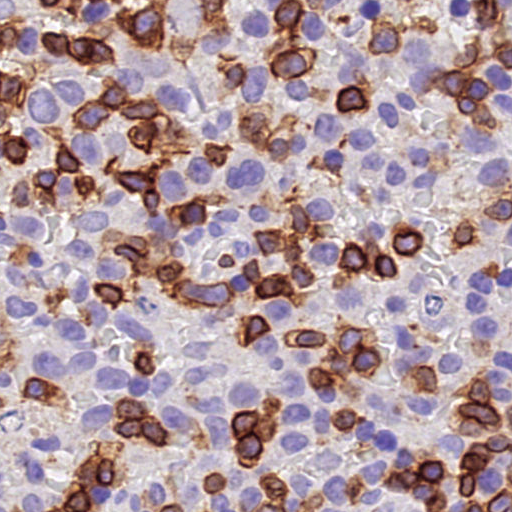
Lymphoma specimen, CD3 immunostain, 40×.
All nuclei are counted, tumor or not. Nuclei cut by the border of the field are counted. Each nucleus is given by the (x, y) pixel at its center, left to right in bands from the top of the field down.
Positive:
(48, 2); (55, 43); (81, 48); (102, 50); (145, 22); (287, 12); (384, 40); (465, 56); (506, 57); (1, 115)
(10, 87); (94, 115); (114, 95); (139, 110); (233, 76); (256, 121); (288, 64); (350, 99); (454, 83); (467, 105)
(476, 88); (15, 152); (47, 179); (66, 160); (133, 180); (142, 134); (216, 154); (277, 148); (21, 193); (126, 252)
(136, 241); (151, 200); (193, 213); (266, 241); (299, 218); (407, 243); (462, 233); (500, 209); (109, 293); (165, 272)
(205, 292); (226, 260); (251, 272); (271, 287); (302, 275); (352, 258); (384, 266); (144, 363); (255, 327); (311, 338)
(318, 376); (349, 340); (365, 360); (426, 378); (36, 387); (130, 407); (130, 427); (153, 432); (243, 421); (249, 445)
(344, 418); (470, 429); (478, 412); (480, 393); (497, 443); (77, 502); (105, 471); (171, 508); (213, 482); (267, 508)
(272, 487); (406, 477); (422, 492); (431, 470); (467, 484); (472, 460); (475, 508); (500, 502)
Negative:
(5, 8); (26, 40); (95, 11); (215, 41); (256, 24); (273, 4); (312, 27); (369, 9); (459, 6); (42, 105)
(69, 92); (128, 79); (172, 97); (224, 120); (254, 82); (297, 89); (328, 127); (388, 113); (405, 101); (424, 78)
(497, 77); (503, 102); (31, 136); (62, 187); (86, 147); (172, 185); (200, 169); (209, 131); (234, 178); (251, 171)
(296, 143); (332, 158); (360, 139); (373, 162); (394, 172); (418, 156); (425, 179); (475, 139); (493, 172); (2, 222)
(29, 227); (52, 226); (79, 249); (91, 220); (113, 196); (162, 226); (176, 249); (192, 237); (214, 229); (228, 214)
(241, 248); (256, 212); (319, 208); (324, 253); (423, 198); (15, 276); (18, 306); (34, 259); (54, 275); (79, 290)
(96, 313); (110, 269); (238, 282); (277, 309); (348, 297); (393, 303); (433, 304); (475, 303); (480, 282); (504, 277)
(4, 379); (48, 364); (70, 328); (81, 361); (112, 377); (132, 327); (161, 382); (194, 375); (196, 349); (266, 344)
(277, 363); (303, 356); (403, 337); (419, 353); (448, 362); (483, 327); (494, 376); (503, 359); (46, 443); (97, 416)
(139, 385); (173, 416); (209, 403); (216, 429); (244, 394); (292, 384); (293, 442); (295, 413); (321, 420); (326, 393)
(364, 429); (385, 440); (419, 406); (452, 444); (501, 393); (32, 503); (33, 470); (99, 494); (120, 495); (134, 501)
(156, 493); (218, 502); (249, 499); (300, 484); (334, 489); (370, 495); (372, 471); (403, 458); (489, 479)
40% of the counted nuclei are positive (78 of 197).